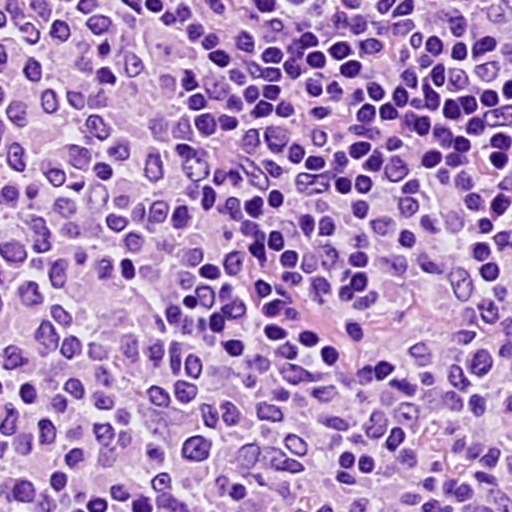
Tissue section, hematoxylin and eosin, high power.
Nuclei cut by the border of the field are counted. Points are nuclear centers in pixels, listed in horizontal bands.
The field holds 311 nuclei.
Nuclei:
(2, 19), (2, 54), (14, 10), (29, 32), (41, 7), (59, 29), (84, 63), (86, 5), (98, 23), (103, 47)
(132, 4), (154, 4), (167, 18), (183, 11), (195, 30), (210, 41), (215, 4), (219, 57), (245, 41), (264, 4)
(271, 55), (277, 24), (295, 48), (296, 1), (308, 38), (315, 9), (315, 59), (339, 50), (340, 19), (350, 3)
(357, 24), (369, 45), (381, 25), (384, 5), (402, 26), (403, 7), (404, 53), (416, 39), (425, 60), (434, 44)
(455, 20), (458, 50), (483, 45), (494, 12), (0, 94), (17, 112), (32, 69), (49, 100), (75, 98), (97, 126)
(98, 99), (106, 74), (132, 64), (167, 81), (189, 81), (196, 101), (205, 123), (215, 88), (227, 122), (234, 102)
(236, 75), (251, 93), (254, 69), (262, 109), (270, 91), (271, 73), (284, 109), (292, 67), (314, 87), (320, 111)
(334, 88), (350, 68), (355, 97), (366, 113), (375, 90), (388, 111), (399, 96), (409, 77), (409, 119), (416, 103)
(423, 124), (430, 97), (439, 74), (451, 108), (458, 77), (468, 104), (475, 126), (488, 70), (489, 97), (499, 116)
(507, 89), (1, 128), (15, 156), (31, 191), (56, 177), (77, 185), (79, 155), (103, 170), (119, 152), (153, 168)
(158, 129), (182, 129), (184, 149), (192, 190), (196, 168), (219, 176), (233, 176), (250, 138), (254, 173), (272, 168)
(276, 137), (295, 154), (312, 181), (314, 162), (318, 138), (340, 158), (342, 184), (359, 129), (359, 149), (362, 183)
(375, 160), (393, 142), (395, 169), (410, 186), (431, 158), (442, 135), (442, 174), (453, 159), (461, 143), (463, 180)
(498, 159), (501, 141), (507, 182), (9, 192), (13, 250), (40, 234), (64, 206), (70, 229), (98, 195), (116, 221)
(121, 201), (133, 242), (138, 212), (159, 211), (180, 216), (208, 197), (227, 234), (233, 208), (248, 226), (253, 206)
(257, 250), (259, 235), (275, 197), (275, 239), (307, 223), (321, 205), (325, 225), (326, 254), (359, 241), (360, 208)
(380, 225), (406, 238), (407, 206), (428, 224), (454, 222), (473, 201), (480, 252), (486, 225), (499, 203), (501, 238)
(31, 293), (37, 263), (58, 272), (61, 315), (80, 257), (104, 268), (127, 268), (172, 313), (186, 279), (189, 301)
(195, 256), (205, 295), (209, 271), (225, 293), (233, 262), (234, 308), (261, 287), (274, 306), (282, 291), (289, 258)
(291, 276), (291, 313), (309, 262), (320, 288), (345, 273), (345, 292), (357, 258), (358, 281), (365, 300), (398, 264)
(431, 267), (461, 282), (467, 314), (488, 311), (489, 271), (499, 291), (13, 357), (47, 335), (71, 346), (97, 351)
(103, 376), (129, 346), (156, 352), (159, 323), (174, 357), (187, 324), (192, 366), (201, 324), (209, 339), (216, 321)
(234, 346), (248, 379), (258, 362), (273, 331), (288, 350), (295, 373), (307, 338), (329, 355), (354, 330), (364, 374)
(382, 369), (421, 353), (427, 378), (458, 377), (466, 335), (480, 362), (506, 349), (507, 325), (2, 447), (9, 421)
(22, 443), (28, 393), (46, 431), (60, 402), (74, 387), (75, 432), (104, 433), (105, 402), (121, 416), (124, 438)
(154, 421), (158, 395), (185, 391), (196, 447), (208, 414), (230, 413), (268, 412), (279, 393), (295, 443), (325, 393)
(336, 438), (337, 423), (356, 438), (361, 396), (377, 424), (395, 438), (404, 386), (407, 414), (433, 397), (451, 429)
(453, 399), (459, 444), (477, 404), (509, 402), (24, 490), (46, 502), (59, 480), (65, 498), (73, 455), (79, 496)
(96, 505), (107, 456), (119, 492), (141, 505), (155, 453), (160, 481), (170, 503), (222, 484), (237, 491), (247, 455)
(258, 478), (271, 457), (291, 464), (325, 508), (344, 477), (347, 459), (359, 506), (365, 463), (407, 457), (410, 498)
(429, 483), (434, 507), (436, 465), (449, 486), (463, 492), (474, 451), (476, 507), (485, 477), (490, 457), (500, 500)
(509, 462)